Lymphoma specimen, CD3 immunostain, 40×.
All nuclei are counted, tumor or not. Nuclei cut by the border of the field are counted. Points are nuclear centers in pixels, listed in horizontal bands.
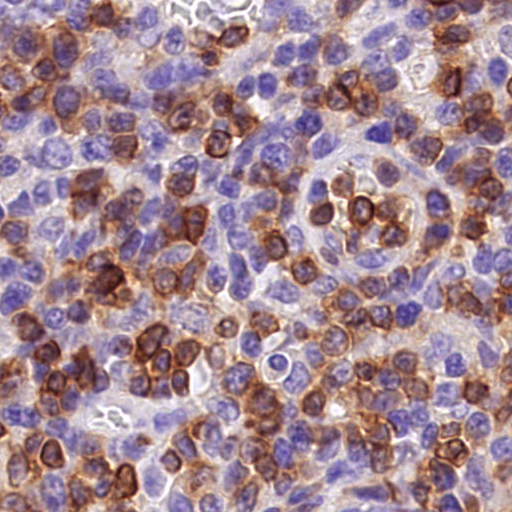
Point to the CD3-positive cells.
(26, 46), (64, 49), (103, 14), (121, 26), (209, 57), (232, 36), (336, 51), (342, 7), (446, 12), (456, 33)
(470, 4), (12, 81), (19, 103), (37, 95), (45, 69), (66, 101), (91, 120), (116, 94), (122, 121), (162, 101)
(180, 116), (221, 102), (243, 123), (302, 74), (313, 95), (337, 97), (348, 79), (365, 102), (404, 126), (450, 84)
(471, 123), (480, 102), (509, 86), (89, 177), (124, 146), (180, 184), (217, 143), (260, 175), (292, 180), (342, 186)
(387, 173), (426, 149), (454, 176), (474, 175), (479, 155), (491, 187), (492, 133), (13, 231), (81, 205), (122, 205)
(125, 227), (129, 245), (175, 222), (194, 222), (276, 247), (284, 212), (322, 213), (329, 255), (352, 241), (361, 210)
(385, 211), (393, 236), (433, 235), (435, 203), (475, 228), (476, 204), (79, 313), (98, 261), (106, 281), (165, 280)
(190, 269), (303, 270), (347, 299), (372, 286), (380, 315), (399, 278), (468, 303), (506, 279), (508, 303), (27, 326)
(49, 352), (56, 381), (72, 366), (85, 374), (99, 380), (150, 339), (161, 361), (179, 379), (187, 352), (216, 356)
(227, 327), (238, 376), (263, 322), (300, 330), (334, 341), (340, 373), (356, 320), (364, 370), (389, 379), (405, 361)
(7, 386), (33, 442), (91, 444), (140, 384), (162, 389), (186, 446), (205, 432), (263, 402), (269, 426), (314, 402)
(328, 445), (353, 440), (379, 435), (415, 388), (450, 430), (475, 391), (14, 501), (17, 467), (51, 454), (78, 490)
(96, 466), (102, 487), (124, 482), (171, 461), (235, 473), (246, 497), (253, 449), (266, 467), (282, 484), (303, 492)
(379, 460), (420, 491), (443, 477), (453, 452), (470, 503)
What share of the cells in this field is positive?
52% (135 positive).